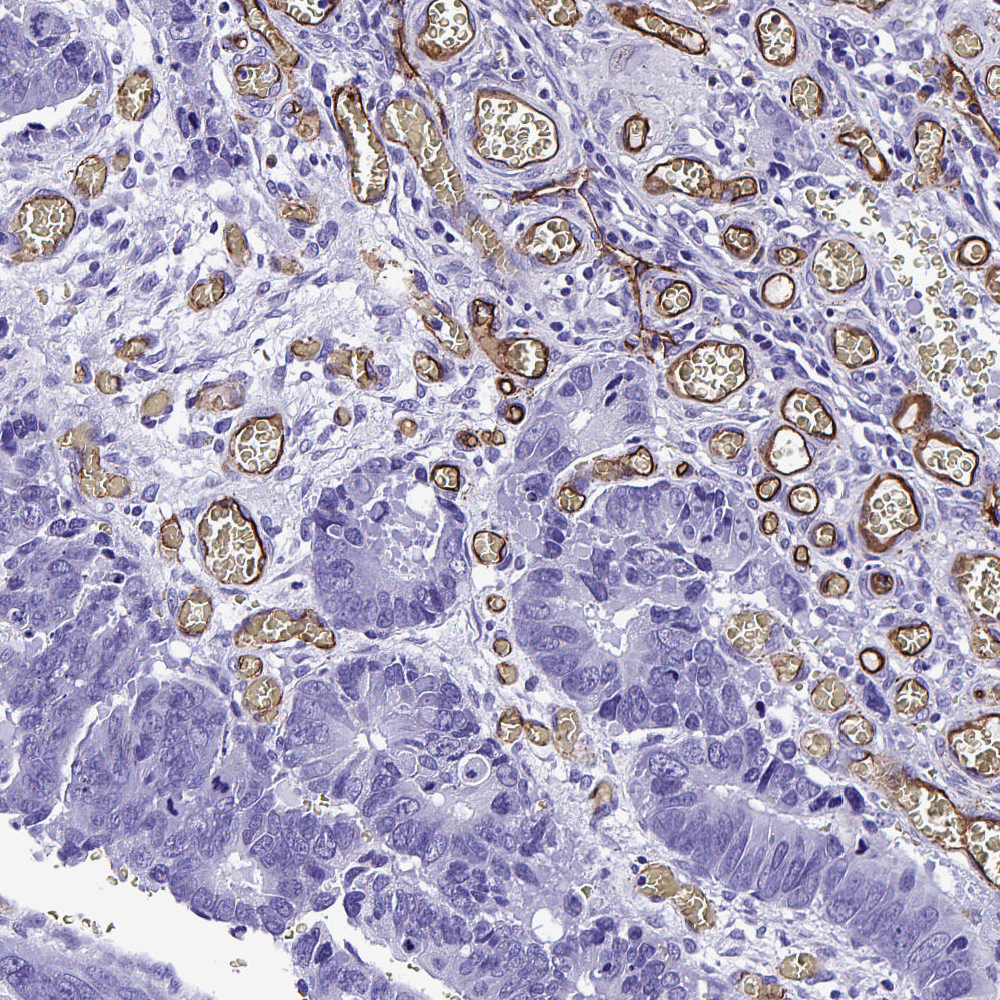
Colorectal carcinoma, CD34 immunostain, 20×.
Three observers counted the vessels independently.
The field holds about 101 CD34-positive vessels, or roughly 400 per mm². The observers' counts ran from 100 to 103.